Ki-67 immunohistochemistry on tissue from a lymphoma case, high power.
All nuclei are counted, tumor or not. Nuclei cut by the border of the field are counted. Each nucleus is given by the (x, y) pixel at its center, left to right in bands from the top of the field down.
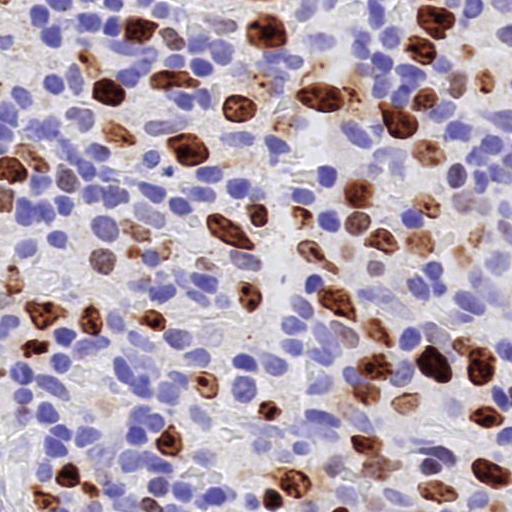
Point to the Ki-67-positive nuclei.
(89, 61), (140, 30), (171, 37), (222, 24), (266, 32), (419, 48), (434, 20), (467, 51), (108, 92), (171, 79)
(238, 107), (320, 97), (397, 122), (425, 99), (456, 83), (484, 81), (11, 169), (30, 156), (66, 177), (117, 135)
(187, 149), (427, 153), (456, 175), (5, 198), (132, 251), (135, 230), (166, 248), (228, 232), (257, 214), (302, 217)
(315, 254), (357, 222), (360, 192), (381, 240), (421, 242), (427, 204), (475, 236), (13, 278), (45, 312), (101, 259)
(204, 264), (248, 296), (337, 300), (374, 267), (34, 346), (90, 320), (152, 320), (206, 383), (375, 366), (378, 331)
(433, 364), (461, 344), (480, 364), (22, 413), (169, 441), (269, 411), (365, 444), (366, 391), (406, 402), (485, 417)
(44, 500), (67, 475), (89, 488), (150, 504), (271, 499), (295, 482), (340, 509), (379, 467), (430, 466), (437, 490)
(439, 453), (491, 473), (497, 506)
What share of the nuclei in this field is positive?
30% (73 positive).